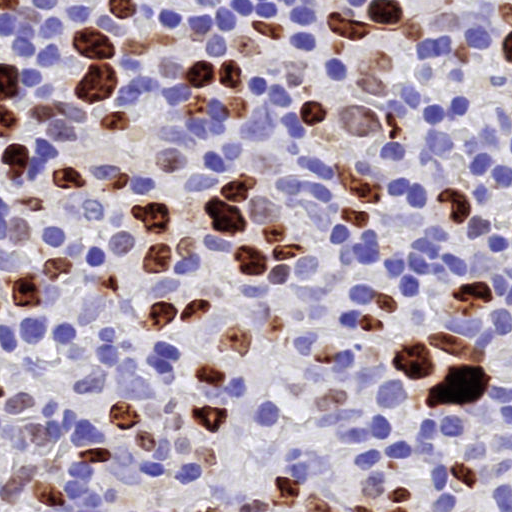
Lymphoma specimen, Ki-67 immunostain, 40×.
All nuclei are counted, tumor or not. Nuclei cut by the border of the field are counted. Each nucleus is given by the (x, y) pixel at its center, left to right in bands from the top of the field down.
36% of the counted nuclei are positive (85 positive).
Positive:
(8, 4) (28, 13) (92, 42) (122, 7) (133, 46) (163, 38) (245, 45) (268, 29) (337, 45) (346, 26)
(378, 61) (385, 11) (411, 30) (443, 21) (462, 53) (506, 13) (507, 47) (6, 119) (7, 80) (51, 121)
(72, 111) (97, 82) (114, 122) (170, 68) (195, 104) (202, 73) (229, 71) (236, 106) (312, 112) (358, 119)
(372, 84) (391, 126) (14, 159) (67, 178) (121, 181) (171, 159) (233, 190) (247, 180) (266, 163) (358, 185)
(19, 231) (121, 243) (152, 216) (186, 245) (225, 216) (263, 211) (273, 232) (287, 250) (354, 216) (455, 204)
(477, 226) (26, 290) (56, 267) (109, 282) (156, 257) (158, 315) (196, 309) (250, 260) (278, 273) (387, 302)
(472, 291) (209, 374) (235, 339) (273, 327) (413, 360) (453, 345) (19, 402) (36, 432) (122, 414) (143, 440)
(171, 405) (174, 422) (209, 416) (329, 399) (458, 385) (17, 481) (48, 492) (95, 454) (205, 455) (254, 506)
(286, 486) (315, 504) (361, 508) (400, 494) (463, 474)